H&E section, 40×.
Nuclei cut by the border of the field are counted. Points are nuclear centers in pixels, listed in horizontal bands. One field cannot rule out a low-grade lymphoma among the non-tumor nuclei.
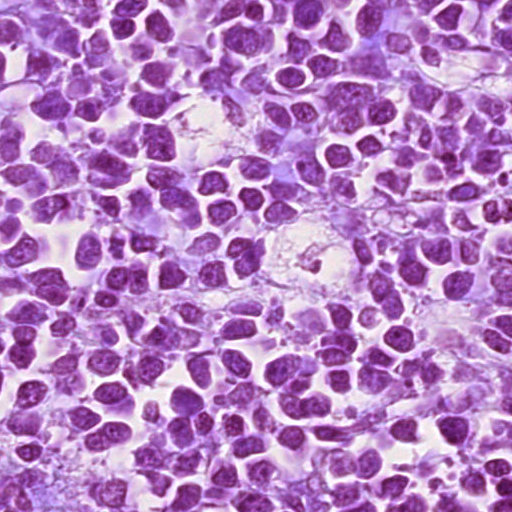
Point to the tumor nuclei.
(10, 33) (38, 61) (48, 25) (68, 41) (87, 17) (89, 3) (97, 49) (126, 16) (141, 51) (157, 26)
(173, 3) (229, 11) (241, 39) (254, 10) (278, 12) (297, 47) (307, 12) (334, 38) (369, 19) (397, 43)
(419, 30) (428, 4) (430, 55) (449, 16) (453, 41) (484, 3) (503, 38) (505, 13) (1, 67) (51, 106)
(78, 87) (89, 108) (149, 104) (156, 73) (214, 79) (233, 111) (253, 82) (277, 114) (290, 77) (303, 112)
(321, 65) (349, 95) (352, 121) (370, 64) (381, 112) (424, 96) (452, 105) (474, 124) (491, 106) (10, 139)
(25, 178) (42, 152) (64, 172) (107, 170) (158, 142) (163, 177) (212, 183) (254, 167) (268, 140) (280, 189)
(311, 171) (337, 155) (342, 185) (368, 144) (394, 181) (408, 156) (425, 137) (448, 136) (451, 164) (464, 191)
(487, 160) (497, 137) (9, 226) (13, 205) (21, 251) (49, 206) (88, 251) (109, 205) (116, 246) (142, 243)
(177, 199) (192, 220) (203, 244) (220, 212) (245, 255) (251, 198) (278, 211) (362, 251) (437, 251) (462, 221)
(469, 251) (491, 211) (507, 209) (12, 284) (27, 315) (47, 276) (51, 294) (106, 299) (117, 278) (138, 280)
(170, 275) (190, 312) (213, 273) (341, 317) (367, 316) (385, 294) (411, 263) (458, 284) (499, 261) (501, 280)
(503, 299) (1, 346) (21, 354) (24, 333) (63, 326) (64, 364) (103, 361) (109, 336) (130, 373) (132, 323)
(149, 369) (170, 337) (199, 369) (236, 363) (237, 328) (282, 369) (333, 356) (339, 380) (345, 341) (373, 378)
(379, 357) (399, 338) (412, 366) (431, 374) (496, 341) (502, 324) (24, 423) (31, 394) (84, 418) (97, 441)
(110, 393) (117, 431) (151, 412) (181, 430) (185, 400) (203, 423) (234, 425) (242, 393) (247, 446) (292, 437)
(293, 405) (299, 385) (319, 406) (329, 433) (404, 430) (454, 429) (506, 404) (7, 494) (29, 451) (29, 478)
(113, 493) (149, 455) (157, 481) (186, 497) (187, 463) (225, 477) (251, 501) (260, 471) (292, 502) (316, 503)
(343, 465) (345, 494) (361, 507) (369, 463) (393, 486) (408, 504) (434, 484) (448, 503) (473, 483) (497, 467)
(501, 505) (504, 487)
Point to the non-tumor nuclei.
(77, 69) (125, 140) (502, 178) (381, 246) (433, 221) (247, 308) (385, 266) (463, 372)
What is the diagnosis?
Diffuse large B-cell lymphoma.
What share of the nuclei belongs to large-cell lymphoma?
182 of 190 nuclei (96%) belong to lymphoma cells.
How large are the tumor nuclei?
The typical tumor nucleus covers about 1.7 times the area of a non-tumor nucleus.